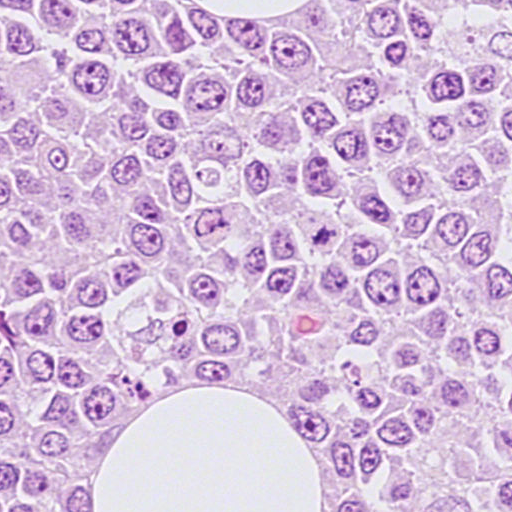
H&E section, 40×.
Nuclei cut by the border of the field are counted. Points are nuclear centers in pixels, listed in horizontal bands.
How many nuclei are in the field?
The field holds 104 nuclei.
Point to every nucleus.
(15, 3) (18, 37) (54, 12) (90, 39) (125, 1) (130, 36) (177, 35) (203, 23) (244, 33) (290, 52)
(315, 18) (382, 21) (395, 51) (418, 24) (501, 44) (5, 105) (90, 76) (133, 126) (164, 78) (168, 118)
(207, 93) (249, 91) (318, 116) (360, 93) (446, 86) (474, 114) (481, 76) (507, 124) (3, 190) (23, 132)
(57, 158) (126, 170) (160, 145) (179, 184) (209, 176) (222, 144) (257, 177) (318, 174) (345, 144) (387, 137)
(408, 180) (440, 129) (464, 178) (18, 231) (76, 226) (146, 239) (147, 208) (207, 220) (282, 243) (324, 235)
(364, 252) (374, 207) (419, 219) (452, 227) (476, 248) (26, 284) (40, 317) (57, 280) (92, 293) (126, 274)
(203, 288) (255, 259) (282, 278) (332, 278) (381, 286) (422, 285) (498, 281) (3, 370) (40, 364) (70, 373)
(84, 327) (147, 332) (178, 327) (213, 370) (221, 338) (305, 323) (350, 372) (363, 332) (407, 355) (434, 323)
(458, 348) (485, 341) (5, 418) (52, 443) (56, 407) (72, 416) (99, 402) (307, 422) (312, 390) (359, 427)
(368, 397) (394, 431) (424, 419) (453, 392) (7, 475) (20, 508) (34, 483) (79, 501) (342, 458) (351, 506)
(369, 457) (402, 490) (448, 505) (506, 492)